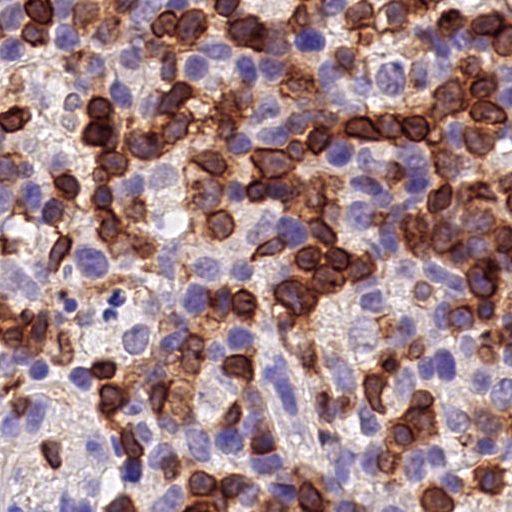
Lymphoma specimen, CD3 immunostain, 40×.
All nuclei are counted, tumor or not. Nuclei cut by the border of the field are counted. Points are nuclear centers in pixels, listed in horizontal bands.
Positive:
(32, 34), (38, 10), (85, 12), (107, 28), (123, 5), (163, 23), (190, 25), (225, 7), (244, 29), (297, 18)
(344, 56), (360, 10), (391, 16), (449, 21), (486, 23), (503, 41), (14, 118), (99, 107), (168, 65), (174, 97)
(296, 83), (363, 127), (391, 125), (416, 127), (448, 98), (469, 66), (482, 87), (487, 112), (67, 185), (97, 134)
(101, 176), (113, 161), (144, 144), (175, 129), (209, 161), (254, 190), (272, 163), (276, 190), (295, 148), (318, 138)
(393, 173), (445, 163), (478, 140), (504, 183), (52, 210), (59, 251), (102, 195), (107, 228), (136, 211), (207, 193)
(219, 224), (268, 248), (321, 231), (413, 231), (439, 198), (445, 237), (476, 221), (476, 247), (477, 192), (503, 238)
(508, 203), (27, 316), (222, 300), (244, 302), (295, 295), (307, 257), (326, 279), (337, 258), (361, 268), (460, 318)
(480, 281), (486, 310), (13, 336), (40, 327), (64, 349), (102, 368), (195, 345), (238, 366), (390, 364), (415, 349)
(19, 404), (92, 446), (109, 399), (130, 442), (158, 395), (232, 414), (263, 440), (374, 391), (402, 433), (420, 399)
(52, 453), (121, 504), (171, 467), (202, 483), (202, 506), (233, 484), (309, 497), (387, 460), (436, 499), (487, 480)
Negative:
(11, 16), (11, 48), (62, 7), (66, 36), (130, 56), (146, 10), (177, 3), (216, 50), (309, 40), (334, 6)
(463, 39), (72, 101), (120, 94), (196, 67), (246, 68), (267, 110), (271, 68), (296, 122), (328, 74), (361, 85)
(390, 79), (420, 75), (5, 167), (25, 170), (133, 183), (162, 177), (234, 190), (237, 142), (271, 135), (337, 154)
(365, 160), (365, 184), (415, 184), (416, 163), (455, 133), (5, 198), (31, 193), (291, 230), (361, 213), (381, 199)
(388, 236), (69, 305), (91, 261), (109, 313), (117, 297), (169, 258), (194, 298), (206, 267), (241, 270), (372, 301)
(422, 289), (441, 315), (443, 276), (23, 355), (39, 369), (80, 376), (136, 338), (174, 339), (215, 350), (239, 337)
(404, 383), (407, 326), (438, 364), (467, 346), (480, 380), (507, 354), (36, 415), (130, 407), (143, 432), (198, 443)
(229, 440), (282, 384), (368, 421), (456, 419), (487, 445), (501, 394), (71, 504), (130, 471), (158, 454), (170, 500)
(267, 464), (283, 492), (344, 506), (392, 508), (436, 456), (450, 482)
54% of the counted nuclei are positive (100 of 186).